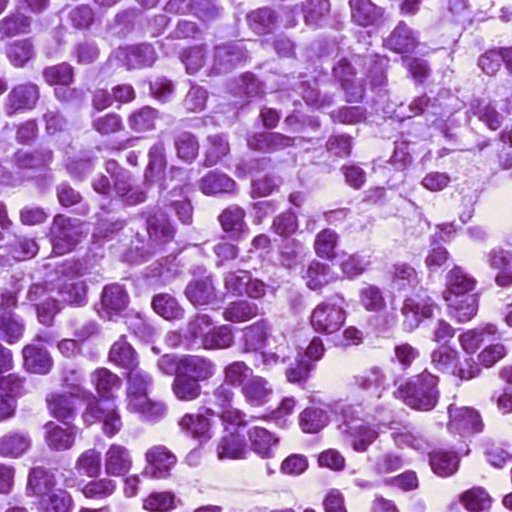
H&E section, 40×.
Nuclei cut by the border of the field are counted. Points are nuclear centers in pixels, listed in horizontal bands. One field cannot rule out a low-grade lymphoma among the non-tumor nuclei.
Diffuse large B-cell lymphoma.
150 of 152 nuclei (99%) belong to lymphoma cells.
Tumor nuclei:
(3, 5) (14, 24) (20, 51) (36, 5) (82, 16) (86, 51) (105, 3) (126, 22) (137, 55) (147, 3)
(158, 23) (184, 30) (194, 9) (194, 57) (227, 58) (262, 20) (284, 47) (314, 10) (365, 12) (408, 50)
(409, 6) (489, 62) (506, 56) (2, 85) (22, 97) (53, 121) (58, 74) (107, 123) (112, 96) (143, 118)
(161, 89) (196, 98) (244, 85) (269, 117) (315, 96) (349, 81) (351, 114) (377, 71) (419, 104) (490, 116)
(27, 132) (31, 159) (79, 164) (118, 184) (155, 164) (186, 147) (215, 150) (216, 183) (263, 186) (269, 141)
(338, 144) (354, 176) (401, 153) (435, 180) (505, 136) (4, 216) (23, 249) (32, 215) (64, 234) (67, 195)
(105, 230) (159, 226) (182, 209) (226, 250) (232, 219) (260, 241) (288, 239) (295, 198) (326, 244) (445, 232)
(9, 298) (36, 290) (47, 310) (71, 268) (74, 292) (114, 298) (166, 306) (200, 291) (233, 283) (240, 311)
(255, 288) (317, 275) (327, 317) (352, 267) (372, 298) (404, 273) (415, 311) (436, 257) (458, 282) (463, 306)
(499, 257) (503, 277) (507, 318) (5, 359) (11, 326) (36, 359) (68, 347) (106, 382) (122, 354) (172, 363)
(173, 339) (199, 323) (218, 338) (248, 383) (255, 336) (306, 362) (353, 335) (405, 353) (443, 331) (443, 354)
(467, 370) (473, 338) (492, 354) (505, 374) (14, 384) (14, 444) (61, 407) (61, 437) (110, 422) (152, 410)
(185, 386) (195, 424) (232, 417) (232, 446) (262, 441) (279, 410) (313, 420) (363, 437) (419, 391) (465, 422)
(504, 403) (6, 478) (16, 509) (47, 490) (89, 462) (98, 488) (117, 460) (131, 485) (160, 458) (160, 501)
(208, 508) (294, 464) (330, 459) (333, 501) (383, 504) (404, 480) (443, 462) (476, 499) (497, 457) (507, 501)
Non-tumor nuclei:
(132, 158) (162, 264)